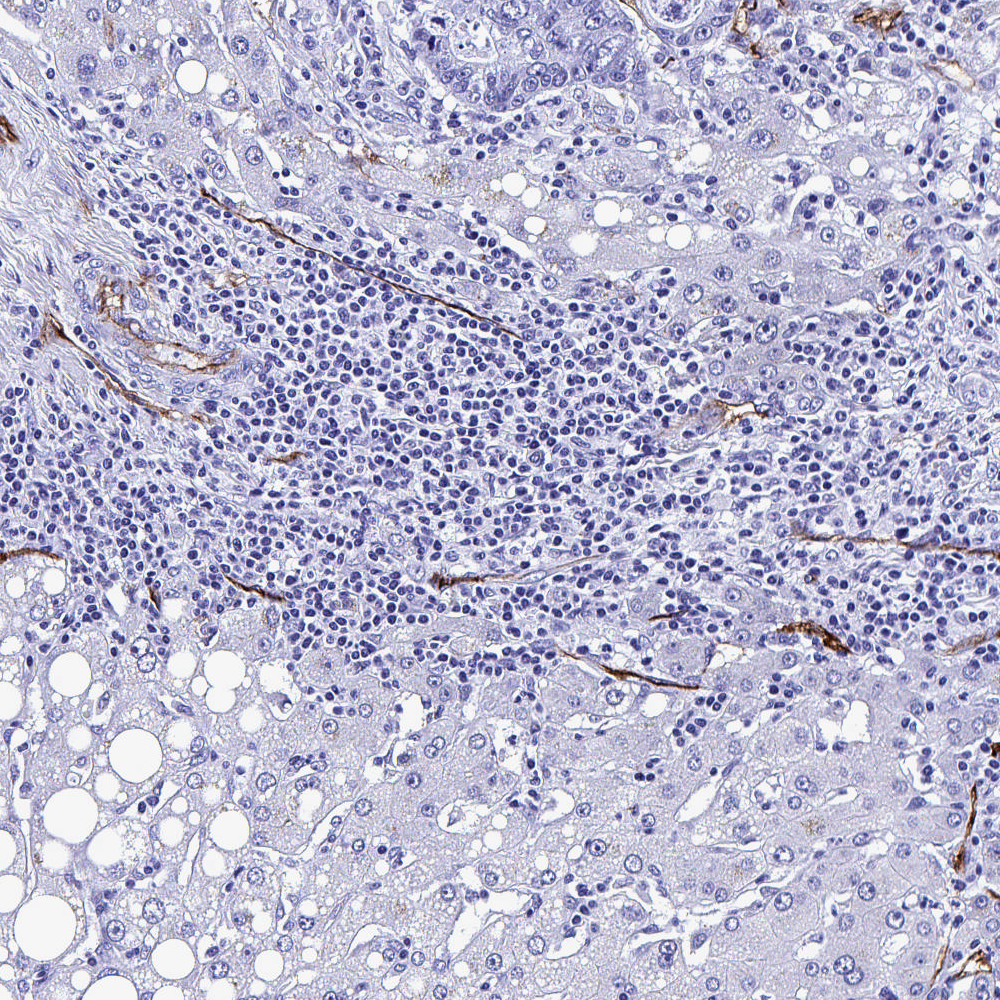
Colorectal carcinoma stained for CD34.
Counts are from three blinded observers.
The field holds about 28 CD34-positive vessels, or roughly 110 per mm². The observers' counts ran from 20 to 28.